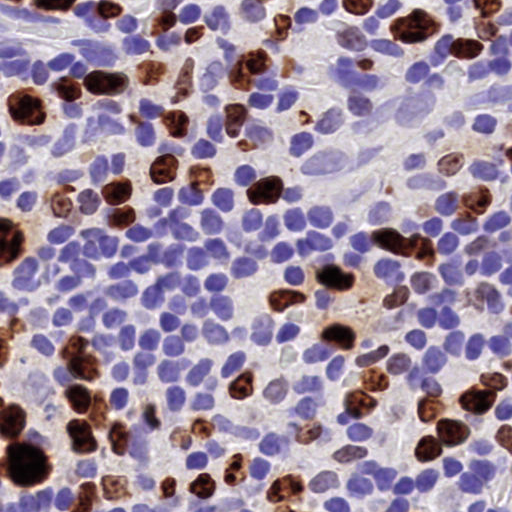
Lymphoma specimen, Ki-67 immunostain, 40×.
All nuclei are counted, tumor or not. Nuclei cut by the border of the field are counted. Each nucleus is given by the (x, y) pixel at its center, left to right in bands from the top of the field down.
Ki-67-positive nuclei: 72 of 277 (26%)
Positive:
(54, 4), (108, 9), (160, 22), (194, 33), (280, 27), (351, 38), (356, 6), (365, 63), (414, 27), (464, 48)
(486, 28), (487, 5), (25, 107), (67, 88), (104, 82), (148, 71), (176, 123), (183, 80), (234, 118), (248, 68)
(287, 65), (116, 190), (164, 169), (200, 175), (266, 189), (450, 162), (508, 153), (10, 241), (62, 201), (120, 217)
(403, 244), (474, 201), (479, 244), (285, 299), (335, 277), (395, 298), (422, 281), (3, 352), (5, 333), (16, 324)
(73, 345), (85, 366), (339, 335), (370, 356), (374, 379), (398, 363), (494, 381), (11, 421), (78, 398), (81, 437)
(98, 410), (118, 437), (150, 416), (180, 438), (201, 428), (241, 386), (309, 432), (358, 403), (429, 409), (450, 432)
(476, 399), (504, 437), (26, 463), (85, 497), (114, 486), (168, 487), (201, 485), (236, 468), (285, 487), (324, 481)
(350, 454), (427, 448)
Negative:
(12, 51), (25, 13), (61, 60), (82, 9), (96, 24), (96, 51), (126, 23), (135, 45), (167, 3), (167, 39)
(189, 14), (217, 19), (225, 49), (253, 10), (305, 15), (328, 6), (370, 23), (386, 46), (388, 7), (440, 48)
(451, 1), (453, 12), (499, 45), (14, 66), (39, 72), (71, 110), (78, 69), (107, 105), (108, 126), (150, 109)
(205, 84), (210, 100), (215, 68), (258, 100), (267, 80), (285, 98), (328, 121), (351, 74), (357, 103), (378, 114)
(415, 107), (416, 71), (455, 119), (477, 68), (484, 122), (488, 94), (500, 64), (8, 187), (16, 159), (36, 139)
(64, 140), (69, 175), (97, 169), (117, 162), (144, 134), (169, 146), (201, 149), (214, 128), (243, 175), (258, 133)
(299, 144), (326, 161), (367, 153), (413, 162), (425, 181), (482, 170), (26, 200), (46, 251), (60, 233), (69, 251)
(88, 201), (90, 250), (92, 233), (108, 244), (127, 250), (137, 233), (152, 211), (155, 250), (159, 226), (163, 195)
(174, 255), (179, 213), (185, 232), (188, 195), (209, 221), (217, 248), (222, 198), (251, 220), (256, 249), (269, 229)
(281, 252), (294, 192), (294, 219), (301, 248), (318, 240), (320, 215), (339, 229), (359, 241), (380, 212), (407, 226)
(432, 227), (446, 203), (447, 243), (464, 225), (497, 221), (504, 236), (8, 305), (25, 283), (26, 265), (37, 317)
(49, 273), (60, 317), (67, 282), (77, 302), (81, 267), (97, 305), (114, 317), (118, 270), (122, 290), (141, 264)
(151, 296), (169, 280), (177, 303), (191, 286), (195, 258), (199, 307), (215, 282), (221, 306), (242, 267), (293, 273)
(320, 298), (351, 258), (388, 271), (426, 316), (439, 297), (447, 316), (451, 275), (470, 266), (489, 263), (493, 301)
(506, 275), (42, 344), (61, 374), (86, 324), (103, 341), (119, 370), (127, 336), (141, 366), (149, 338), (167, 370)
(168, 321), (173, 345), (184, 361), (189, 332), (198, 371), (210, 383), (214, 331), (233, 363), (260, 338), (262, 323)
(287, 331), (317, 352), (335, 367), (415, 376), (416, 338), (435, 358), (453, 342), (473, 346), (499, 344), (118, 398)
(139, 442), (174, 398), (202, 401), (214, 447), (235, 427), (269, 445), (276, 390), (306, 408), (308, 384), (343, 419)
(360, 432), (431, 386), (480, 446), (505, 408), (11, 507), (29, 504), (44, 498), (63, 498), (86, 468), (117, 509)
(141, 507), (145, 481), (195, 460), (260, 467), (336, 505), (360, 486), (368, 465), (384, 476), (398, 505), (403, 485)
(425, 479), (451, 466), (469, 483), (477, 506), (484, 468)